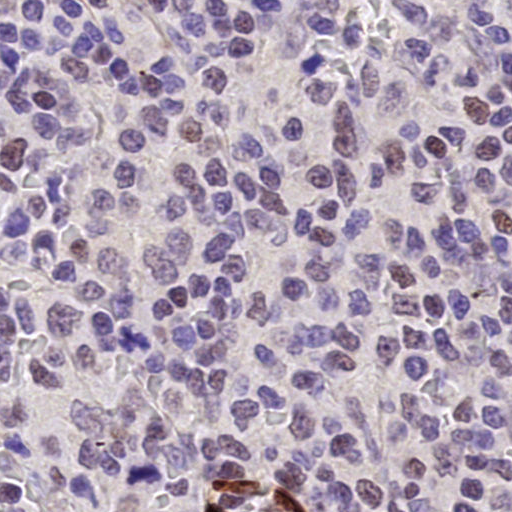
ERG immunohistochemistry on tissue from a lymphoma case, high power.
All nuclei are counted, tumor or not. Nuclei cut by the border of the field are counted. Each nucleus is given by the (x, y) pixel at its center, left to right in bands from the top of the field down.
Positive:
(102, 54); (157, 4); (182, 4); (221, 27); (239, 46); (242, 22); (264, 22); (293, 39); (328, 4); (411, 11)
(481, 47); (17, 100); (21, 80); (43, 99); (46, 81); (46, 125); (68, 110); (74, 68); (151, 85); (153, 119)
(213, 78); (219, 114); (321, 90); (341, 117); (353, 91); (368, 79); (390, 100); (434, 69); (476, 109); (495, 94)
(6, 183); (13, 153); (35, 158); (64, 139); (72, 170); (80, 135); (124, 174); (131, 139); (184, 174); (191, 129)
(208, 146); (215, 173); (244, 184); (270, 178); (319, 176); (343, 180); (345, 143); (376, 174); (393, 157); (424, 191)
(434, 146); (482, 177); (488, 148); (506, 169); (508, 135); (13, 250); (36, 205); (43, 250); (60, 215); (78, 245)
(102, 198); (128, 201); (176, 207); (179, 244); (197, 197); (256, 217); (271, 201); (278, 230); (321, 235); (327, 209)
(393, 233); (457, 194); (478, 250); (502, 221); (24, 313); (62, 318); (91, 290); (110, 260); (158, 263); (161, 308)
(178, 295); (198, 284); (217, 306); (234, 267); (257, 305); (292, 287); (317, 268); (367, 260); (400, 274); (406, 304)
(430, 266); (433, 305); (505, 310); (5, 366); (6, 328); (43, 375); (54, 356); (84, 356); (178, 371); (195, 381)
(203, 356); (205, 328); (216, 378); (218, 349); (228, 331); (306, 378); (338, 361); (345, 337); (387, 348); (415, 338)
(473, 354); (501, 363); (51, 444); (85, 416); (126, 414); (149, 446); (156, 426); (171, 400); (188, 441); (212, 407)
(232, 446); (241, 424); (244, 408); (301, 424); (331, 425); (341, 443); (354, 411); (396, 431); (408, 405); (461, 434)
(464, 410); (9, 466); (9, 493); (56, 475); (82, 488); (88, 454); (109, 463); (118, 449); (173, 455); (177, 486)
(208, 449); (230, 470); (230, 501); (236, 486); (284, 480); (286, 501); (296, 472); (318, 448); (324, 472); (352, 456)
(368, 492); (392, 506); (410, 489); (413, 468); (441, 454); (463, 507); (471, 488); (476, 461); (502, 466)
66% of the counted nuclei are positive (159 positive).